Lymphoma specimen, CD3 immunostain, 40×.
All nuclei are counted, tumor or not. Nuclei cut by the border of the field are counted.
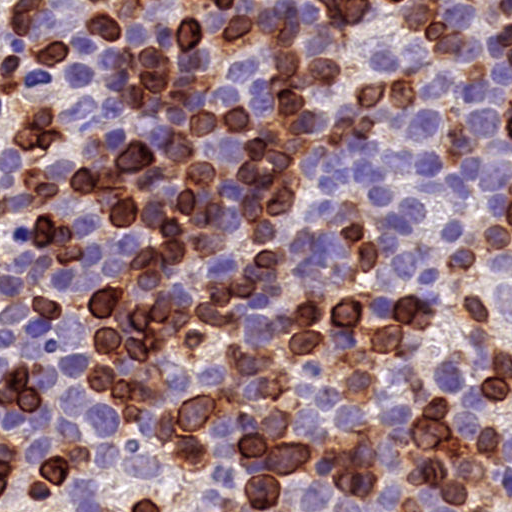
About 51% of the roughly 210 nuclei counted are positive.